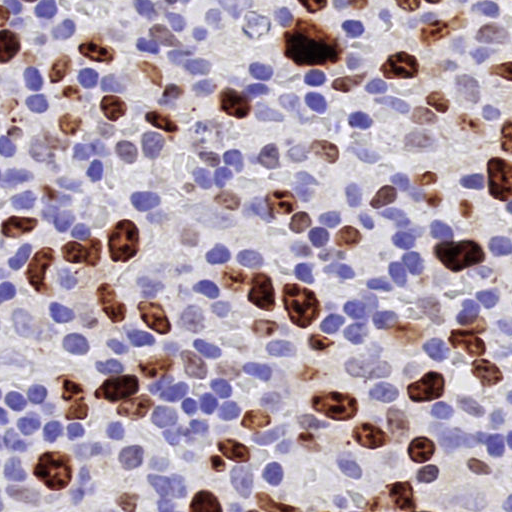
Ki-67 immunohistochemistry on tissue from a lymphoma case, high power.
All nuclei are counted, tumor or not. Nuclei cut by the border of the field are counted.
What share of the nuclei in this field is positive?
About 35%, of roughly 240 counted.